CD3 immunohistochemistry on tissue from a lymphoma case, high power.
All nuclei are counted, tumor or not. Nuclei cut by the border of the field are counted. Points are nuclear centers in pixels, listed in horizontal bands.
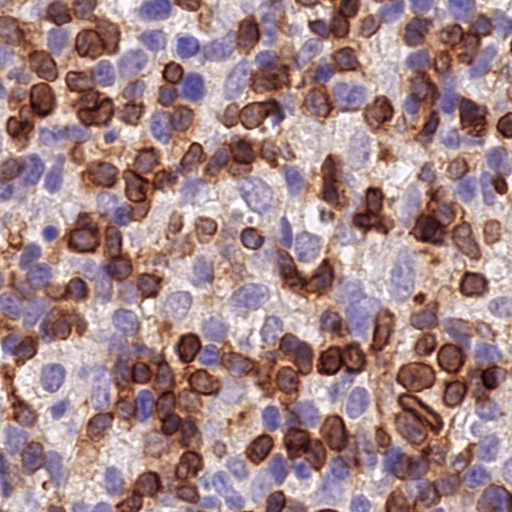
Positive:
(9, 29); (42, 63); (58, 12); (83, 7); (88, 40); (109, 32); (189, 3); (248, 33); (308, 2); (319, 28)
(340, 28); (345, 57); (348, 7); (369, 25); (416, 30); (442, 60); (451, 34); (468, 48); (482, 25); (13, 126)
(16, 96); (27, 115); (41, 97); (80, 80); (90, 97); (97, 114); (132, 112); (171, 71); (181, 117); (230, 116)
(255, 113); (263, 80); (317, 102); (377, 111); (423, 87); (431, 123); (468, 109); (505, 124); (10, 169); (77, 152)
(104, 173); (135, 185); (145, 159); (164, 178); (192, 154); (219, 157); (242, 152); (271, 152); (329, 169); (456, 168)
(499, 184); (83, 239); (113, 242); (139, 209); (175, 222); (205, 229); (251, 237); (331, 194); (368, 221); (373, 200)
(424, 227); (444, 213); (465, 239); (492, 231); (76, 288); (119, 267); (148, 284); (286, 263); (320, 279); (423, 319)
(472, 284); (25, 347); (46, 330); (62, 327); (121, 374); (141, 372); (163, 375); (188, 346); (201, 381); (237, 363)
(286, 380); (289, 343); (304, 357); (330, 321); (330, 359); (353, 356); (382, 329); (416, 376); (425, 343); (450, 357)
(492, 376); (24, 413); (99, 423); (124, 409); (165, 404); (170, 423); (187, 431); (188, 400); (296, 443); (333, 432)
(410, 427); (420, 410); (455, 392); (33, 458); (130, 504); (146, 484); (188, 464); (188, 492); (260, 448); (275, 501)
(316, 454); (326, 510); (397, 502); (410, 465); (438, 449); (448, 482); (462, 458); (494, 500)
Negative:
(58, 39); (130, 63); (154, 39); (155, 9); (187, 46); (220, 46); (266, 59); (268, 30); (307, 51); (391, 11)
(417, 59); (420, 5); (461, 7); (483, 61); (501, 23); (105, 71); (135, 90); (161, 126); (167, 94); (193, 86)
(237, 79); (324, 71); (349, 93); (410, 104); (448, 81); (449, 102); (32, 171); (47, 138); (54, 174); (79, 132)
(110, 135); (295, 181); (359, 150); (426, 171); (450, 137); (467, 188); (487, 188); (497, 159); (29, 254); (49, 232)
(105, 201); (121, 213); (256, 193); (285, 231); (307, 245); (409, 204); (9, 305); (34, 311); (39, 275); (82, 267)
(102, 283); (128, 291); (179, 304); (204, 267); (250, 295); (349, 291); (361, 316); (403, 275); (501, 307); (11, 341)
(51, 375); (119, 346); (125, 322); (140, 349); (210, 354); (215, 329); (271, 330); (485, 353); (14, 439); (58, 410)
(101, 390); (144, 403); (155, 442); (270, 417); (308, 412); (357, 401); (382, 437); (488, 411); (2, 462); (5, 488)
(54, 465); (56, 508); (102, 507); (114, 480); (219, 449); (226, 489); (236, 469); (261, 485); (278, 468); (302, 471)
(338, 467); (360, 504); (392, 458); (418, 489); (476, 475); (489, 448); (508, 470)
55% of the counted nuclei are positive (118 of 215).